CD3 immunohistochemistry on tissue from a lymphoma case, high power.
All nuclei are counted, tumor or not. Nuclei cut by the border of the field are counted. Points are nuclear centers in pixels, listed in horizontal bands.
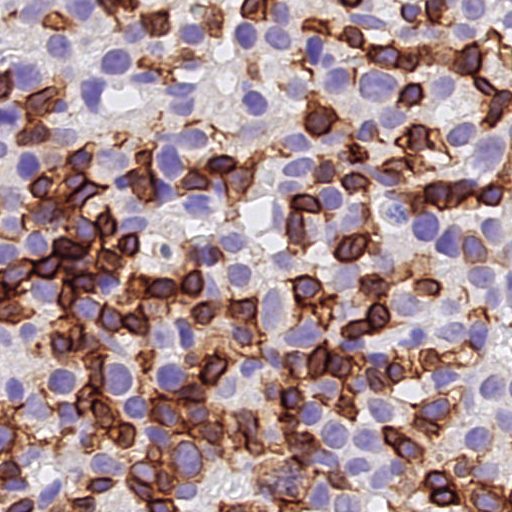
45% of the counted nuclei are positive (96 positive).
Positive:
(54, 21); (155, 21); (213, 20); (254, 9); (351, 1); (353, 36); (387, 55); (433, 8); (467, 59); (4, 84)
(38, 99); (60, 105); (319, 121); (410, 94); (484, 85); (497, 108); (32, 133); (40, 185); (74, 179); (79, 158)
(141, 182); (143, 157); (194, 180); (220, 163); (241, 177); (324, 171); (354, 181); (357, 152); (417, 138); (462, 190)
(43, 212); (68, 248); (83, 193); (85, 228); (105, 223); (129, 244); (209, 254); (294, 228); (304, 202); (351, 248)
(437, 195); (492, 194); (17, 271); (47, 265); (66, 295); (84, 281); (108, 260); (109, 319); (162, 287); (192, 282)
(204, 313); (242, 309); (307, 286); (373, 285); (378, 315); (427, 287); (62, 343); (93, 364); (133, 323); (146, 359)
(191, 358); (213, 369); (242, 335); (295, 364); (317, 362); (339, 365); (356, 329); (376, 380); (395, 371); (428, 358)
(101, 412); (126, 434); (167, 413); (191, 392); (196, 413); (211, 431); (247, 420); (291, 397); (391, 435); (425, 426)
(435, 408); (8, 469); (21, 505); (83, 502); (101, 484); (140, 489); (143, 470); (154, 452); (161, 505); (163, 481)
(283, 481); (408, 449); (437, 480); (443, 496); (462, 468); (486, 502)